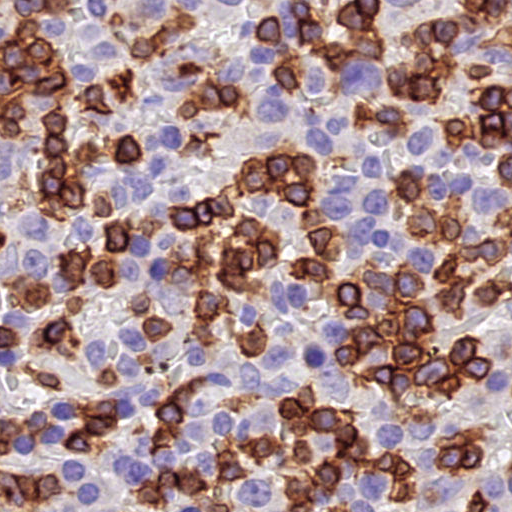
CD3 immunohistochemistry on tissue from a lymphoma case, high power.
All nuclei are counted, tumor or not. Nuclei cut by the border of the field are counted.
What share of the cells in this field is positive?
About 53%, of roughly 230 counted.